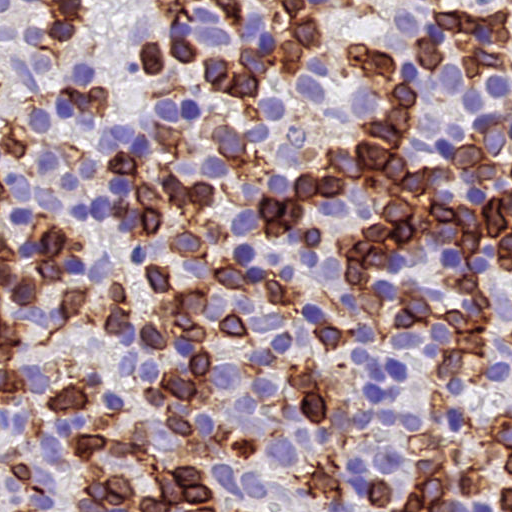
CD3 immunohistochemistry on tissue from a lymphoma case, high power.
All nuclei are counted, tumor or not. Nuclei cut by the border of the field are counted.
CD3-positive cells: about 44% of roughly 240 counted